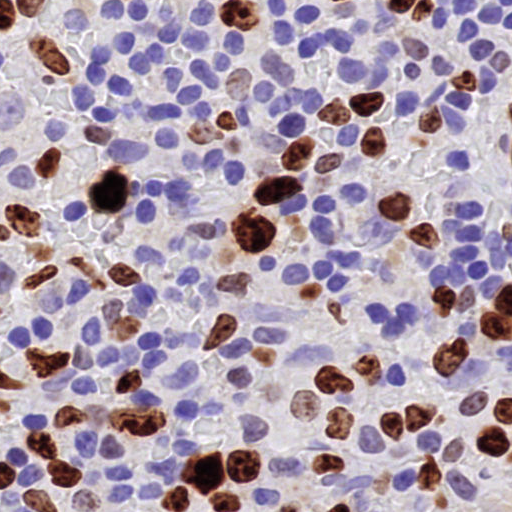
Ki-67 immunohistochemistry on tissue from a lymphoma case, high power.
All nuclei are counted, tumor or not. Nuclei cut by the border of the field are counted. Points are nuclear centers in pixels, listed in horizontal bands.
Positive:
(6, 13) (29, 7) (240, 14) (401, 4) (414, 48) (422, 9) (499, 61) (48, 79) (226, 121) (238, 85)
(334, 112) (366, 103) (430, 121) (464, 81) (48, 163) (97, 134) (203, 133) (276, 190) (298, 154) (328, 162)
(373, 142) (3, 232) (22, 220) (38, 250) (109, 192) (113, 231) (203, 230) (252, 231) (395, 207) (424, 235)
(507, 230) (38, 277) (88, 271) (112, 310) (123, 274) (233, 282) (310, 291) (335, 310) (444, 300) (465, 298)
(504, 300) (9, 382) (45, 360) (81, 358) (125, 328) (128, 381) (220, 330) (239, 377) (264, 355) (332, 380)
(368, 368) (450, 357) (495, 326) (4, 405) (42, 444) (69, 416) (96, 414) (137, 420) (253, 428) (305, 405)
(339, 423) (392, 425) (417, 417) (473, 403) (493, 440) (503, 410) (5, 474) (38, 500) (64, 473) (85, 500)
(110, 448) (176, 499) (203, 472) (225, 502) (242, 465) (288, 508) (327, 463) (339, 508) (382, 483) (429, 473)
(441, 502) (453, 450)
Ki-67-positive nuclei: 82 (35% of all counted)